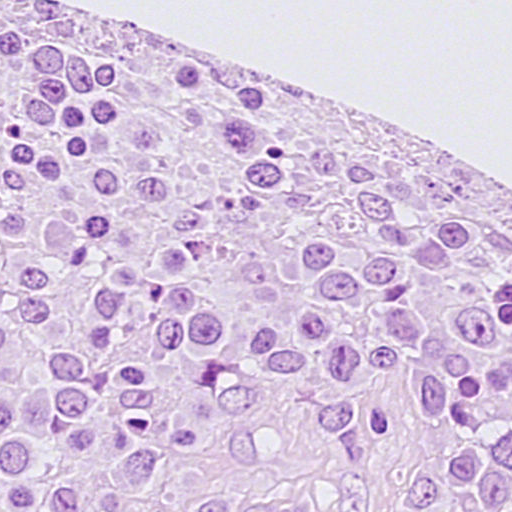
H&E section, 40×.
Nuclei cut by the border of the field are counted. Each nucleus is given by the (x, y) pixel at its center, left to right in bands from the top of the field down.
Nuclei:
(9, 42), (47, 7), (47, 59), (59, 28), (39, 111), (51, 89), (72, 117), (77, 74), (103, 112), (104, 74)
(186, 75), (224, 78), (249, 97), (292, 90), (12, 180), (14, 131), (21, 153), (48, 168), (75, 146), (105, 182)
(142, 139), (150, 188), (237, 134), (263, 174), (273, 151), (321, 160), (359, 174), (12, 224), (77, 255), (96, 226)
(186, 220), (196, 247), (227, 203), (249, 202), (297, 199), (317, 255), (373, 205), (392, 233), (431, 253), (452, 234)
(33, 277), (33, 309), (104, 302), (155, 291), (174, 259), (180, 298), (253, 271), (338, 285), (379, 270), (394, 292)
(503, 293), (505, 313), (65, 366), (99, 336), (100, 380), (131, 374), (169, 333), (203, 328), (210, 373), (262, 340)
(285, 360), (311, 325), (342, 362), (381, 356), (401, 325), (455, 364), (475, 325), (496, 378), (3, 416), (70, 401)
(80, 438), (119, 439), (134, 398), (137, 422), (182, 436), (235, 399), (241, 446), (335, 415), (348, 440), (377, 420)
(432, 395), (457, 413), (467, 386), (12, 457), (20, 496), (63, 500), (109, 501), (139, 464), (213, 506), (352, 493)
(421, 491), (463, 464), (492, 488), (503, 450)
The field holds 94 nuclei.